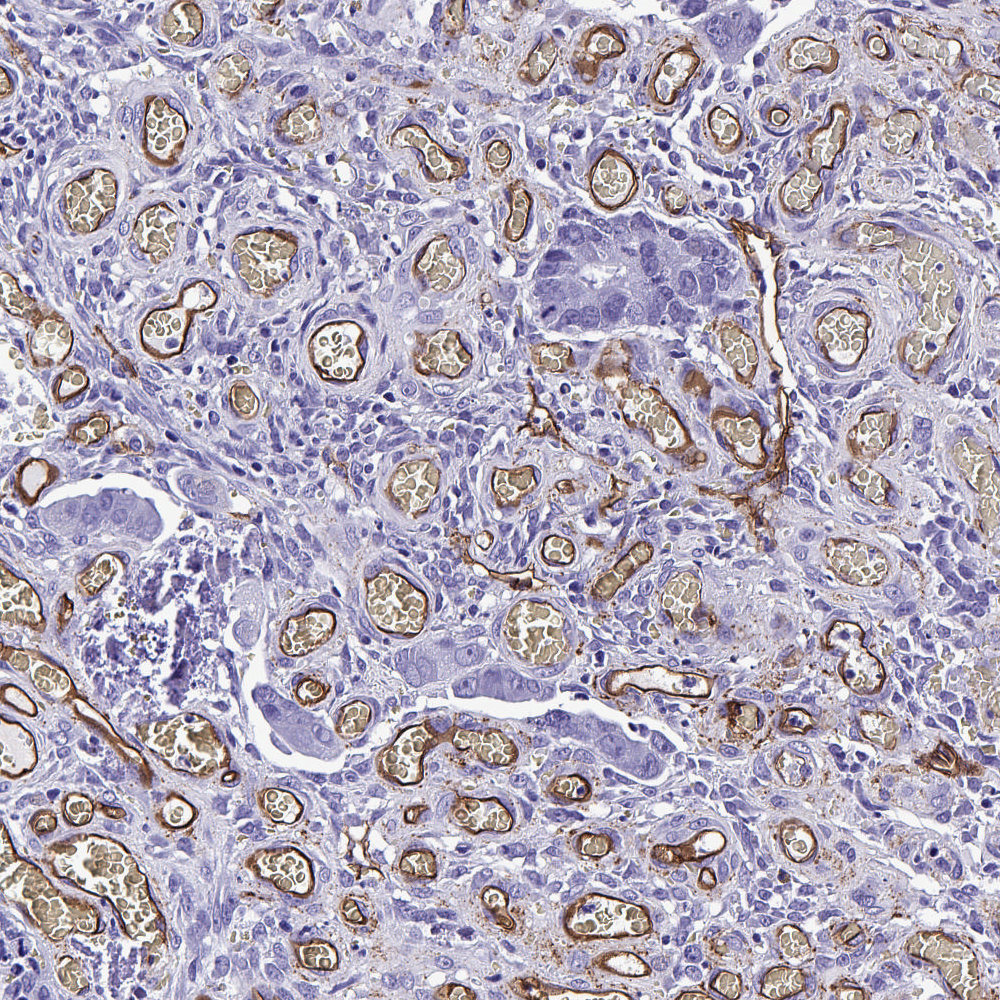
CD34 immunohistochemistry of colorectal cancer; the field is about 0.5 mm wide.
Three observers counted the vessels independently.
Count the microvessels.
About 112 (median of the three counts; range 89 to 116).
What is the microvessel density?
About 450 per mm².